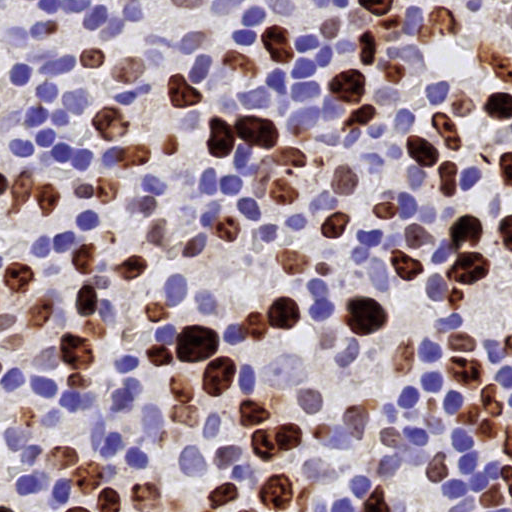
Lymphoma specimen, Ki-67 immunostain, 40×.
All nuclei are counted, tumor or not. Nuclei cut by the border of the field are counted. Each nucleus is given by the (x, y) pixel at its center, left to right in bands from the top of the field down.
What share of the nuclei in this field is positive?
43%: 108 of 249.
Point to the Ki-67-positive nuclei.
(50, 25) (91, 57) (187, 2) (239, 62) (276, 42) (330, 26) (358, 17) (366, 46) (376, 5) (389, 21)
(425, 33) (443, 19) (495, 61) (109, 122) (126, 68) (181, 92) (348, 86) (360, 115) (393, 71) (460, 103)
(498, 105) (2, 183) (20, 189) (83, 190) (106, 189) (133, 155) (219, 136) (256, 130) (261, 176) (283, 190)
(288, 157) (300, 133) (343, 179) (421, 150) (446, 131) (447, 177) (505, 168) (46, 197) (108, 236) (146, 205)
(155, 231) (195, 244) (226, 227) (334, 223) (384, 209) (417, 236) (465, 231) (506, 231) (18, 277) (40, 313)
(83, 258) (86, 300) (99, 282) (130, 267) (156, 311) (282, 312) (291, 261) (364, 314) (405, 264) (455, 297)
(468, 267) (6, 320) (11, 342) (47, 357) (76, 351) (79, 380) (94, 327) (159, 355) (196, 343) (218, 375)
(253, 325) (283, 372) (404, 356) (460, 341) (465, 372) (508, 345) (27, 416) (162, 439) (180, 388) (185, 415)
(252, 413) (262, 444) (288, 437) (310, 400) (320, 430) (355, 420) (370, 403) (390, 437) (431, 404) (469, 414)
(485, 430) (491, 401) (508, 441) (4, 509) (61, 457) (77, 509) (87, 477) (108, 500) (145, 495) (222, 495)
(226, 456) (276, 492) (302, 497) (319, 470) (376, 501) (437, 468) (491, 497) (506, 474)
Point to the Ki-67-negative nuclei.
(15, 37) (37, 30) (39, 55) (49, 5) (75, 5) (95, 16) (111, 28) (132, 10) (153, 55) (190, 41)
(224, 5) (243, 36) (252, 15) (280, 5) (306, 43) (321, 2) (324, 56) (340, 2) (345, 45) (392, 51)
(411, 19) (413, 59) (473, 5) (9, 120) (19, 73) (35, 115) (45, 91) (58, 64) (59, 117) (74, 100)
(132, 94) (188, 121) (199, 68) (227, 105) (254, 97) (276, 79) (283, 104) (303, 68) (303, 116) (304, 90)
(331, 108) (385, 95) (402, 121) (436, 91) (21, 147) (44, 137) (45, 158) (61, 152) (80, 158) (109, 156)
(153, 184) (207, 181) (230, 184) (240, 156) (329, 137) (351, 136) (372, 161) (376, 129) (393, 151) (415, 175)
(469, 177) (503, 135) (41, 247) (63, 241) (86, 219) (210, 212) (249, 208) (267, 231) (296, 220) (322, 202)
(359, 253) (369, 236) (388, 194) (393, 240) (406, 205) (427, 214) (441, 252) (446, 212) (494, 205) (52, 269)
(54, 295) (58, 317) (106, 312) (175, 289) (205, 302) (318, 287) (321, 309) (323, 268) (378, 273) (436, 286)
(12, 378) (126, 363) (166, 334) (232, 334) (246, 378) (327, 337) (348, 354) (429, 351) (432, 382) (448, 321)
(493, 350) (504, 377) (16, 437) (43, 386) (51, 418) (69, 400) (87, 399) (96, 429) (110, 444) (122, 400)
(133, 385) (151, 422) (211, 426) (338, 439) (390, 412) (408, 397) (412, 414) (416, 435) (433, 423) (452, 402)
(461, 440) (509, 400) (27, 484) (30, 453) (61, 491) (109, 472) (135, 458) (192, 461) (242, 471) (320, 505)
(342, 506) (360, 485) (388, 465) (398, 505) (412, 454) (453, 488) (464, 505) (468, 462) (478, 481) (492, 468)
(503, 509)